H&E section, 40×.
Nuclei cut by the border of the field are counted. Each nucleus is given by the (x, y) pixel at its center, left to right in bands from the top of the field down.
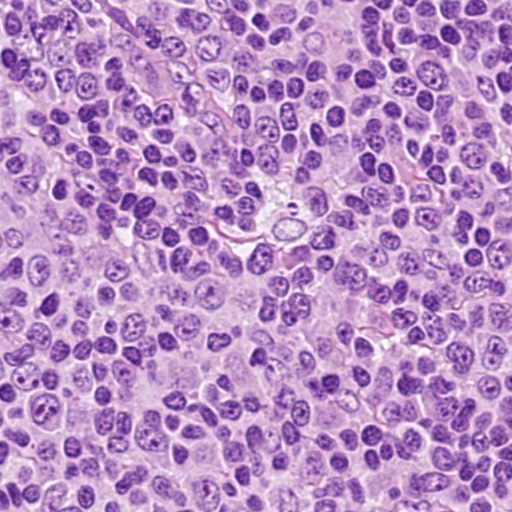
The field holds 354 nuclei.
Nuclei:
(12, 22), (14, 63), (17, 4), (28, 14), (28, 46), (43, 26), (53, 1), (59, 52), (70, 22), (82, 4)
(85, 53), (113, 63), (120, 19), (122, 42), (149, 31), (157, 10), (173, 46), (184, 1), (193, 19), (208, 47)
(217, 5), (235, 24), (239, 4), (241, 60), (255, 41), (260, 22), (279, 35), (284, 13), (301, 62), (305, 22)
(311, 6), (313, 42), (326, 2), (369, 14), (370, 38), (383, 3), (387, 36), (401, 14), (405, 35), (408, 2)
(424, 8), (427, 40), (444, 51), (449, 34), (450, 8), (466, 25), (470, 47), (475, 7), (485, 29), (490, 57)
(502, 11), (505, 32), (505, 53), (3, 97), (35, 117), (37, 79), (59, 115), (64, 79), (86, 85), (93, 109)
(93, 126), (114, 81), (129, 95), (142, 114), (163, 114), (178, 71), (192, 93), (213, 122), (217, 78), (240, 83)
(242, 115), (257, 93), (276, 90), (282, 65), (288, 116), (294, 87), (315, 70), (316, 98), (335, 115), (343, 71)
(364, 78), (364, 103), (372, 125), (377, 68), (392, 109), (397, 64), (404, 86), (414, 120), (424, 100), (432, 75)
(443, 104), (472, 110), (485, 87), (504, 80), (506, 112), (8, 145), (14, 164), (29, 180), (49, 133), (59, 189)
(70, 147), (83, 158), (86, 188), (98, 144), (108, 175), (122, 154), (125, 133), (148, 174), (151, 153), (162, 134)
(168, 179), (170, 160), (185, 150), (191, 176), (210, 158), (225, 150), (230, 187), (241, 164), (253, 188), (267, 164)
(268, 128), (268, 149), (288, 142), (301, 174), (312, 159), (317, 133), (338, 142), (357, 141), (368, 162), (376, 142)
(386, 172), (393, 132), (412, 146), (426, 154), (435, 173), (441, 154), (448, 134), (455, 174), (472, 187), (473, 155)
(481, 129), (499, 171), (13, 236), (18, 209), (55, 234), (73, 220), (105, 230), (106, 212), (114, 193), (123, 221)
(127, 200), (144, 206), (146, 228), (169, 236), (185, 213), (191, 200), (198, 235), (212, 247), (225, 214), (244, 204)
(247, 224), (288, 228), (300, 253), (315, 200), (323, 237), (343, 218), (357, 204), (372, 254), (377, 196), (390, 239)
(398, 193), (400, 217), (420, 192), (428, 217), (455, 193), (459, 234), (463, 219), (482, 236), (487, 208), (499, 253)
(503, 224), (504, 197), (12, 269), (12, 296), (38, 269), (49, 303), (69, 270), (84, 306), (105, 294), (116, 268)
(128, 291), (142, 258), (160, 257), (163, 311), (174, 294), (179, 258), (196, 270), (210, 294), (230, 263), (260, 259)
(268, 309), (278, 284), (294, 308), (302, 275), (324, 262), (351, 274), (377, 290), (399, 291), (402, 317), (409, 263)
(430, 273), (431, 300), (435, 258), (456, 271), (473, 256), (476, 281), (477, 315), (496, 285), (501, 315), (1, 369)
(10, 320), (19, 354), (26, 375), (38, 334), (50, 378), (59, 350), (79, 327), (82, 349), (82, 378), (99, 369)
(104, 344), (110, 325), (123, 372), (132, 354), (133, 326), (147, 345), (165, 340), (187, 326), (217, 340), (224, 383)
(236, 330), (258, 356), (262, 337), (276, 372), (307, 359), (324, 346), (330, 383), (345, 332), (360, 375), (362, 346)
(382, 383), (405, 365), (415, 334), (425, 364), (433, 326), (455, 321), (459, 355), (493, 352), (508, 381), (0, 417)
(6, 392), (15, 412), (16, 436), (44, 407), (66, 392), (72, 446), (102, 394), (104, 420), (117, 443), (123, 423)
(150, 438), (151, 417), (172, 422), (174, 400), (192, 431), (204, 412), (210, 392), (222, 433), (229, 409), (250, 402)
(253, 437), (271, 440), (285, 396), (290, 433), (300, 412), (315, 387), (325, 441), (329, 418), (347, 400), (349, 438)
(371, 435), (391, 412), (408, 411), (410, 384), (411, 439), (425, 421), (440, 384), (442, 433), (446, 408), (463, 415)
(463, 440), (480, 442), (482, 419), (489, 386), (498, 435), (506, 409), (3, 450), (3, 501), (14, 493), (25, 473)
(31, 492), (45, 450), (55, 494), (70, 470), (70, 509), (85, 495), (89, 466), (111, 467), (111, 507), (131, 479)
(138, 496), (168, 489), (180, 453), (206, 494), (229, 488), (234, 452), (242, 475), (254, 502), (256, 463), (280, 460)
(287, 500), (314, 462), (318, 492), (324, 505), (334, 485), (339, 461), (356, 490), (371, 458), (386, 451), (393, 493)
(401, 450), (412, 507), (414, 485), (433, 481), (442, 458), (459, 458), (462, 492), (467, 470), (479, 483), (480, 505)
(483, 462), (500, 490), (502, 470), (505, 452)